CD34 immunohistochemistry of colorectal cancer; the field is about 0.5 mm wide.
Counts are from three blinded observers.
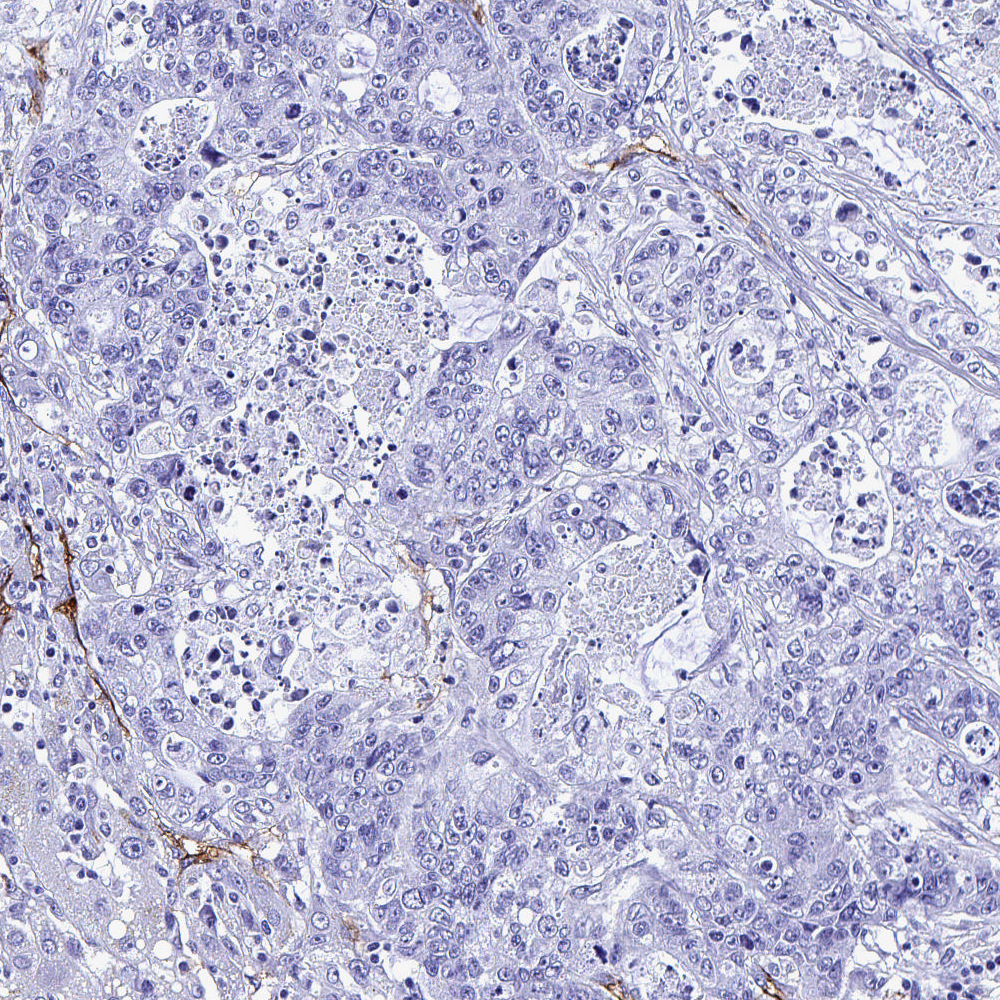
The field holds about 13 CD34-positive vessels, or roughly 50 per mm². The observers' counts ran from 8 to 15.